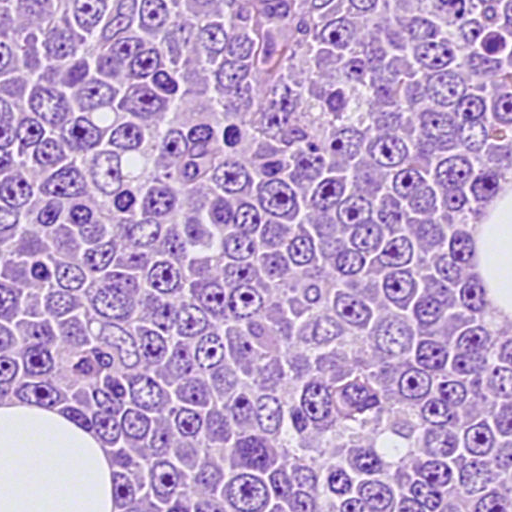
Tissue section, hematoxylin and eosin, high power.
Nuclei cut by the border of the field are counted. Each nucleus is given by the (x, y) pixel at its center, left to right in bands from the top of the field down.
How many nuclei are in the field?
The field holds 171 nuclei.
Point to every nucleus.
(4, 55) (59, 43) (88, 12) (115, 26) (124, 47) (126, 7) (145, 63) (152, 12) (213, 36) (241, 45)
(243, 13) (268, 10) (268, 48) (281, 7) (302, 26) (320, 2) (337, 32) (363, 3) (420, 28) (433, 54)
(450, 9) (470, 30) (489, 12) (493, 43) (508, 12) (5, 124) (49, 105) (75, 73) (95, 94) (142, 98)
(164, 81) (232, 73) (278, 104) (335, 100) (354, 67) (436, 123) (453, 93) (484, 64) (504, 108) (5, 159)
(14, 190) (29, 131) (48, 151) (67, 182) (80, 133) (107, 171) (127, 136) (174, 143) (190, 169) (200, 133)
(231, 134) (231, 176) (270, 167) (292, 135) (306, 167) (347, 142) (388, 150) (406, 181) (454, 171) (472, 135)
(484, 186) (6, 218) (50, 211) (80, 213) (92, 232) (123, 199) (144, 231) (159, 201) (173, 247) (193, 228)
(222, 210) (238, 245) (246, 217) (274, 231) (277, 197) (300, 249) (326, 193) (353, 210) (366, 235) (389, 211)
(396, 252) (423, 200) (454, 198) (461, 245) (5, 298) (40, 271) (61, 302) (69, 276) (99, 256) (112, 302)
(124, 283) (137, 260) (163, 276) (164, 316) (211, 295) (239, 273) (244, 300) (273, 264) (311, 293) (349, 261)
(351, 309) (398, 284) (429, 309) (447, 268) (472, 294) (5, 337) (7, 368) (33, 332) (36, 360) (72, 331)
(84, 365) (105, 359) (120, 342) (153, 346) (179, 360) (190, 320) (209, 351) (223, 379) (239, 341) (255, 328)
(269, 374) (326, 329) (392, 335) (414, 383) (430, 354) (466, 363) (473, 339) (501, 381) (506, 352) (38, 393)
(77, 417) (106, 426) (107, 402) (114, 385) (135, 423) (144, 391) (158, 437) (188, 422) (194, 390) (217, 425)
(242, 408) (268, 412) (298, 421) (315, 401) (354, 392) (367, 403) (435, 412) (439, 441) (453, 392) (478, 438)
(504, 418) (122, 489) (164, 478) (177, 507) (205, 507) (207, 476) (246, 493) (252, 452) (281, 484) (302, 502)
(304, 478) (339, 481) (352, 505) (367, 460) (376, 494) (409, 506) (425, 494) (435, 471) (475, 476) (494, 503)
(504, 456)